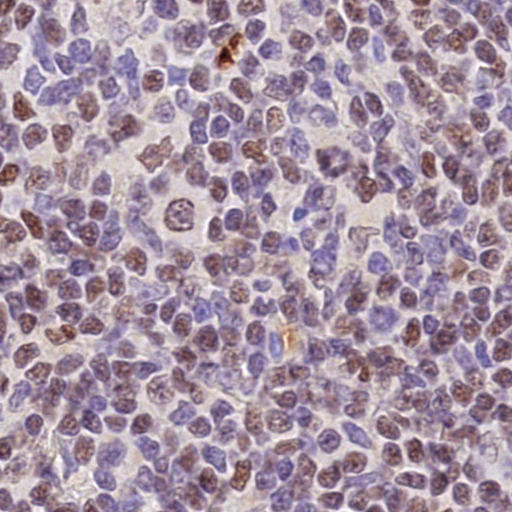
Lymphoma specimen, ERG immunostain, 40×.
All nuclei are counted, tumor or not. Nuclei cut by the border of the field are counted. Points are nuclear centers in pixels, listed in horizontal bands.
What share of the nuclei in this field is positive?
78% (272 positive).
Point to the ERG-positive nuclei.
(5, 26) (6, 6) (8, 55) (23, 15) (54, 32) (78, 18) (101, 57) (119, 29) (147, 26) (189, 35)
(217, 10) (220, 33) (224, 57) (234, 40) (250, 7) (254, 29) (296, 59) (300, 40) (322, 36) (335, 23)
(353, 9) (356, 38) (386, 4) (391, 27) (399, 38) (401, 53) (419, 1) (421, 17) (425, 63) (433, 35)
(449, 15) (455, 41) (468, 29) (480, 11) (485, 51) (499, 31) (508, 14) (21, 106) (87, 106) (88, 75)
(109, 87) (113, 109) (124, 127) (153, 80) (164, 112) (181, 96) (199, 78) (201, 112) (216, 101) (234, 111)
(246, 76) (254, 121) (274, 118) (275, 86) (297, 82) (357, 112) (372, 103) (414, 84) (437, 107) (450, 80)
(478, 119) (487, 77) (499, 65) (8, 136) (8, 174) (33, 134) (38, 178) (61, 136) (79, 176) (102, 184)
(155, 153) (160, 183) (177, 163) (193, 152) (197, 174) (217, 187) (220, 150) (240, 184) (254, 150) (275, 145)
(288, 168) (333, 160) (365, 188) (383, 180) (384, 156) (428, 163) (450, 166) (458, 133) (469, 187) (492, 141)
(499, 166) (507, 183) (11, 229) (31, 222) (59, 241) (72, 225) (73, 207) (89, 232) (98, 209) (138, 199)
(179, 214) (215, 229) (233, 218) (248, 247) (251, 226) (267, 204) (270, 242) (307, 238) (319, 196) (322, 221)
(340, 220) (361, 236) (404, 197) (406, 226) (425, 201) (432, 217) (448, 201) (470, 229) (487, 233) (488, 192)
(506, 215) (9, 274) (15, 303) (29, 259) (35, 297) (53, 275) (69, 289) (69, 312) (94, 286) (115, 279)
(125, 308) (135, 260) (149, 307) (166, 272) (169, 308) (184, 256) (188, 287) (212, 263) (228, 263) (230, 317)
(238, 290) (244, 264) (263, 307) (287, 306) (290, 280) (308, 311) (315, 278) (349, 280) (357, 298) (387, 284)
(407, 296) (412, 275) (458, 269) (459, 301) (478, 276) (478, 294) (480, 312) (491, 258) (1, 322) (24, 354)
(26, 322) (39, 372) (60, 334) (68, 363) (87, 381) (91, 323) (100, 367) (120, 368) (125, 349) (144, 323)
(155, 337) (179, 379) (182, 323) (184, 356) (205, 338) (206, 368) (228, 334) (232, 355) (232, 378) (255, 332)
(275, 376) (300, 372) (314, 350) (341, 323) (353, 360) (358, 330) (364, 374) (379, 354) (392, 367) (411, 332)
(429, 368) (437, 346) (447, 332) (469, 326) (474, 378) (500, 321) (502, 349) (503, 377) (3, 384) (17, 437)
(33, 424) (53, 391) (68, 425) (74, 393) (82, 447) (90, 421) (116, 422) (124, 404) (127, 387) (141, 422)
(159, 389) (197, 393) (199, 426) (226, 430) (242, 439) (248, 385) (253, 418) (279, 421) (287, 398) (287, 445)
(329, 440) (353, 409) (359, 396) (386, 427) (398, 418) (403, 400) (421, 402) (441, 398) (448, 420) (461, 392)
(467, 433) (476, 413) (485, 400) (502, 412) (4, 449) (4, 498) (15, 464) (23, 506) (40, 492) (64, 508)
(89, 506) (106, 502) (148, 479) (161, 464) (174, 506) (187, 456) (192, 496) (207, 478) (240, 474) (254, 458)
(265, 479) (269, 458) (297, 487) (305, 467) (328, 476) (331, 499) (354, 461) (359, 499) (374, 508) (375, 492)
(391, 453) (392, 497) (410, 479) (414, 449) (418, 504) (438, 483) (441, 451) (452, 470) (460, 492) (470, 468)
(480, 509) (488, 490)